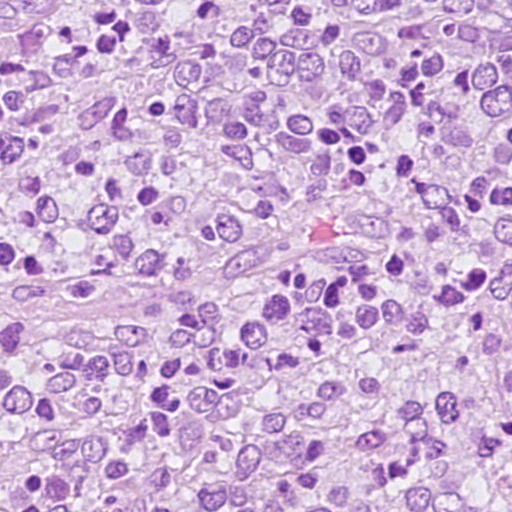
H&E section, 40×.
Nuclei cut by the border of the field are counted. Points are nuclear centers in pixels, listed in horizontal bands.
Nuclei:
(6, 10); (34, 37); (65, 32); (105, 17); (106, 43); (121, 28); (149, 1); (162, 43); (163, 60); (204, 8)
(206, 50); (241, 36); (260, 24); (262, 47); (278, 5); (299, 38); (300, 16); (329, 34); (339, 1); (348, 61)
(366, 5); (368, 42); (410, 32); (448, 28); (457, 5); (468, 33); (9, 67); (10, 99); (40, 79); (44, 112)
(65, 65); (95, 112); (120, 124); (157, 108); (186, 72); (186, 109); (217, 109); (253, 107); (280, 66); (299, 124)
(309, 65); (334, 112); (357, 118); (375, 88); (394, 111); (409, 71); (418, 93); (431, 64); (435, 110); (462, 80)
(484, 75); (496, 100); (12, 150); (28, 185); (32, 142); (45, 129); (69, 155); (83, 167); (112, 187); (138, 162)
(167, 164); (172, 138); (234, 129); (239, 152); (292, 141); (321, 164); (328, 136); (345, 132); (355, 176); (356, 154)
(370, 147); (403, 164); (425, 128); (478, 185); (509, 134); (5, 254); (27, 218); (47, 208); (101, 217); (122, 243)
(147, 194); (155, 217); (178, 204); (207, 232); (228, 227); (263, 208); (323, 232); (339, 254); (372, 225); (406, 233)
(432, 233); (436, 196); (451, 217); (472, 203); (501, 195); (503, 230); (27, 292); (32, 265); (82, 287); (147, 260)
(182, 271); (209, 313); (246, 259); (276, 306); (284, 276); (299, 280); (315, 290); (331, 295); (341, 280); (358, 272)
(366, 290); (366, 315); (391, 310); (394, 265); (448, 296); (473, 278); (476, 319); (502, 282); (4, 379); (11, 335)
(60, 382); (98, 363); (122, 362); (130, 334); (170, 367); (179, 338); (188, 320); (192, 369); (203, 336); (215, 359)
(223, 383); (231, 357); (253, 334); (285, 360); (313, 344); (315, 322); (345, 329); (416, 322); (490, 343); (507, 381)
(17, 399); (44, 408); (54, 443); (92, 405); (135, 433); (159, 423); (160, 394); (173, 405); (214, 403); (273, 421)
(316, 409); (331, 390); (368, 384); (370, 439); (417, 428); (434, 446); (446, 406); (488, 445); (506, 426); (30, 508)
(32, 483); (56, 486); (59, 508); (78, 474); (92, 449); (116, 469); (157, 479); (209, 456); (211, 498); (238, 496)
(247, 460); (283, 485); (308, 480); (313, 449); (319, 509); (396, 469); (417, 498); (437, 468); (447, 502)
The field holds 179 nuclei.